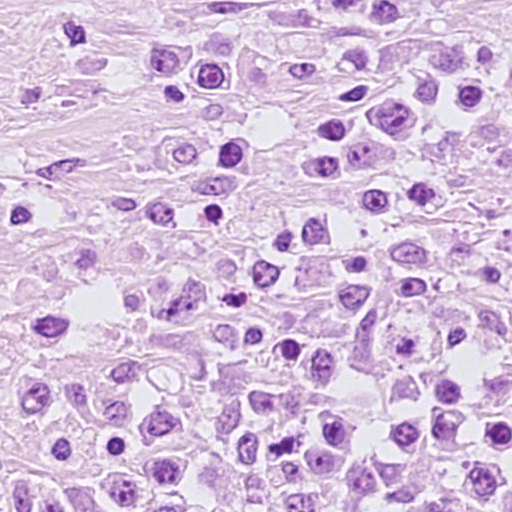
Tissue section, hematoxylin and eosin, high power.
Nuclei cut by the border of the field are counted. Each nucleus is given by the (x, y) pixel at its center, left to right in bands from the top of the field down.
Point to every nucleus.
(73, 32), (163, 60), (228, 6), (341, 3), (356, 56), (383, 13), (484, 54), (31, 94), (91, 64), (173, 92)
(210, 75), (211, 111), (301, 69), (354, 93), (392, 117), (426, 90), (469, 95), (59, 168), (184, 153), (213, 184)
(229, 155), (325, 165), (330, 129), (365, 153), (19, 215), (123, 203), (160, 212), (212, 212), (283, 239), (312, 231)
(373, 199), (409, 253), (420, 193), (85, 259), (131, 301), (183, 300), (225, 267), (233, 297), (263, 273), (311, 271)
(353, 295), (354, 264), (411, 286), (491, 274), (50, 325), (123, 372), (226, 334), (252, 335), (289, 349), (320, 363)
(364, 337), (405, 347), (456, 335), (491, 320), (498, 382), (35, 398), (76, 393), (115, 410), (115, 445), (160, 423)
(228, 417), (260, 401), (282, 445), (333, 432), (405, 433), (443, 427), (446, 391), (499, 433), (21, 497), (60, 448)
(119, 487), (164, 470), (247, 448), (291, 472), (298, 502), (319, 461), (360, 478), (388, 471), (400, 495), (481, 481)
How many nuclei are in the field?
The field holds 80 nuclei.